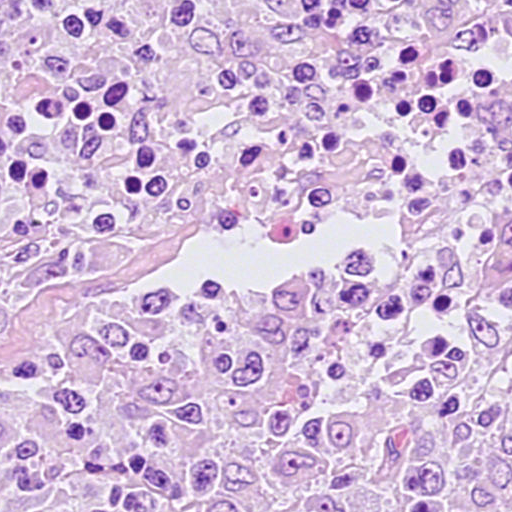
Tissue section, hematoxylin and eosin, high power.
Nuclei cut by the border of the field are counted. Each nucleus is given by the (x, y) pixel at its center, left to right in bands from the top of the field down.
The field holds 143 nuclei.
Nuclei:
(40, 3), (56, 63), (73, 25), (92, 15), (117, 26), (146, 51), (182, 13), (204, 40), (243, 45), (274, 4)
(287, 32), (309, 4), (311, 19), (332, 16), (358, 2), (361, 34), (371, 62), (407, 54), (439, 17), (469, 38)
(16, 122), (49, 107), (70, 92), (81, 109), (92, 81), (105, 120), (114, 93), (138, 127), (180, 124), (226, 79)
(246, 69), (258, 104), (261, 79), (292, 93), (303, 72), (314, 91), (314, 110), (346, 65), (363, 89), (398, 76)
(403, 106), (426, 103), (430, 77), (439, 118), (445, 70), (464, 107), (481, 77), (495, 115), (2, 145), (18, 170)
(37, 148), (39, 179), (69, 136), (89, 147), (132, 184), (144, 155), (155, 185), (187, 143), (202, 159), (249, 155)
(306, 151), (329, 140), (398, 163), (412, 181), (456, 158), (493, 185), (20, 228), (27, 252), (103, 222), (183, 203)
(227, 218), (283, 232), (307, 226), (319, 196), (417, 205), (486, 235), (507, 233), (44, 273), (155, 301), (188, 315)
(210, 288), (285, 299), (315, 277), (354, 294), (358, 262), (389, 307), (420, 292), (426, 273), (440, 302), (444, 256)
(453, 276), (506, 297), (25, 368), (54, 360), (82, 344), (100, 354), (113, 334), (138, 351), (163, 357), (220, 326)
(222, 362), (248, 370), (270, 324), (302, 337), (336, 369), (377, 350), (438, 345), (445, 367), (454, 354), (481, 328)
(69, 400), (75, 430), (158, 390), (159, 433), (189, 412), (279, 422), (302, 391), (312, 428), (340, 433), (421, 390)
(448, 405), (461, 430), (489, 414), (506, 443), (26, 449), (27, 479), (93, 467), (115, 494), (120, 467), (132, 503)
(136, 462), (156, 477), (202, 473), (222, 506), (238, 476), (294, 461), (325, 505), (341, 482), (392, 448), (420, 506)
(431, 477), (481, 496), (501, 474)